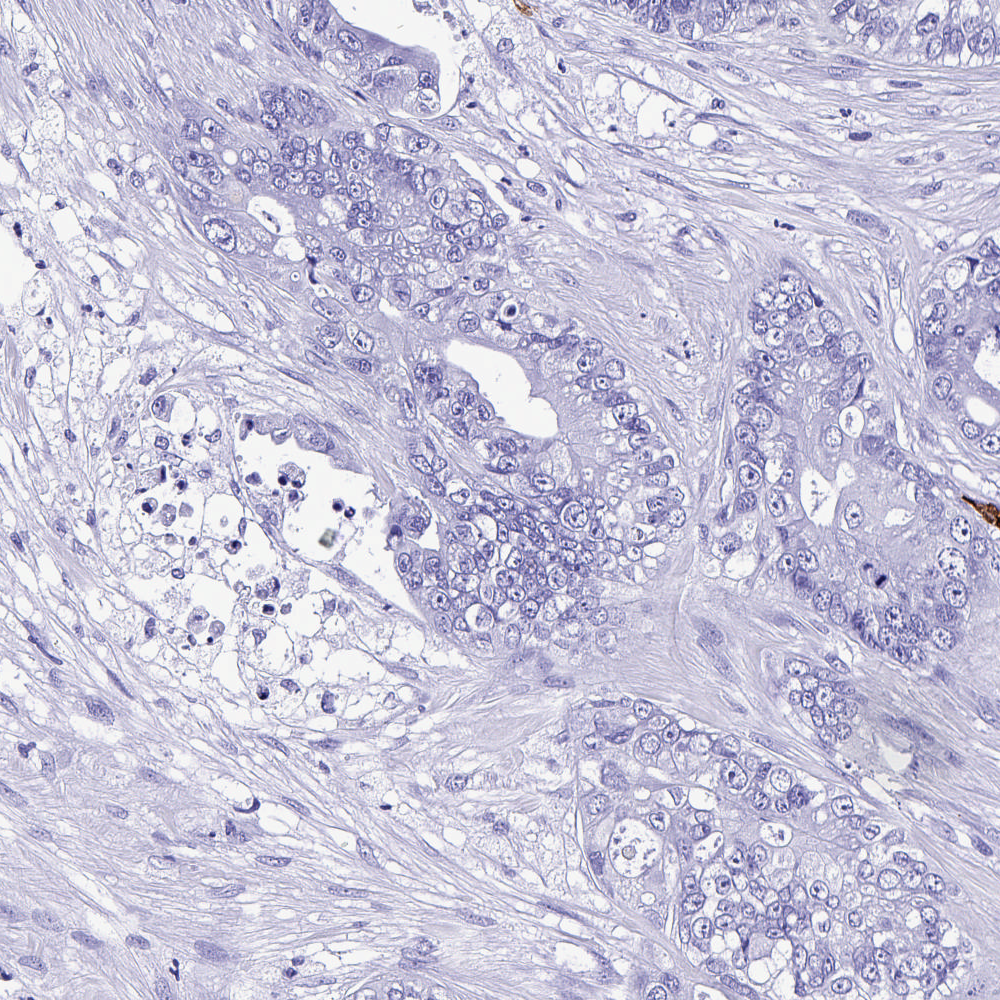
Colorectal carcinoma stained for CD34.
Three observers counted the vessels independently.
Vessel count, median: 2
Range across observers: none, all agreed
Microvessel density: about 10 per mm²